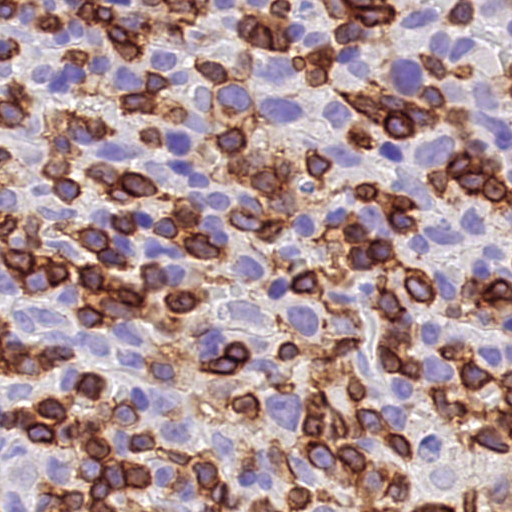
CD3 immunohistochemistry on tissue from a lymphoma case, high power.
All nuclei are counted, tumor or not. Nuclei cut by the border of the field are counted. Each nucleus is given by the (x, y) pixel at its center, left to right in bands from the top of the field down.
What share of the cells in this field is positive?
51% (117 positive).
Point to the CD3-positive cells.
(5, 12); (6, 48); (49, 23); (75, 57); (86, 12); (104, 13); (116, 33); (128, 50); (247, 26); (261, 36)
(279, 7); (298, 63); (322, 56); (335, 7); (347, 32); (358, 1); (373, 13); (461, 12); (10, 113); (96, 127)
(133, 102); (155, 82); (175, 114); (212, 72); (316, 76); (359, 102); (392, 102); (396, 125); (419, 116); (432, 65)
(432, 96); (456, 116); (464, 70); (4, 154); (55, 168); (62, 143); (66, 189); (78, 134); (103, 172); (137, 184)
(149, 133); (231, 140); (263, 181); (316, 165); (366, 191); (438, 180); (458, 164); (472, 180); (477, 146); (494, 188)
(7, 227); (119, 195); (122, 223); (200, 245); (245, 221); (354, 232); (379, 249); (399, 220); (403, 203); (18, 260)
(36, 282); (57, 273); (89, 316); (92, 276); (117, 309); (128, 296); (151, 276); (181, 300); (304, 281); (360, 257)
(389, 303); (418, 288); (468, 288); (494, 291); (25, 365); (59, 352); (161, 370); (222, 365); (236, 351); (288, 351)
(345, 345); (388, 359); (410, 368); (474, 375); (507, 380); (7, 419); (40, 432); (51, 408); (90, 385); (97, 447)
(123, 415); (142, 441); (246, 405); (312, 425); (338, 425); (354, 389); (368, 420); (399, 444); (446, 406); (490, 440)
(508, 396); (73, 500); (89, 470); (99, 490); (99, 507); (115, 475); (137, 476); (179, 458); (205, 472); (219, 492)
(298, 497); (321, 456); (350, 457); (372, 482); (397, 491); (433, 507); (469, 500)